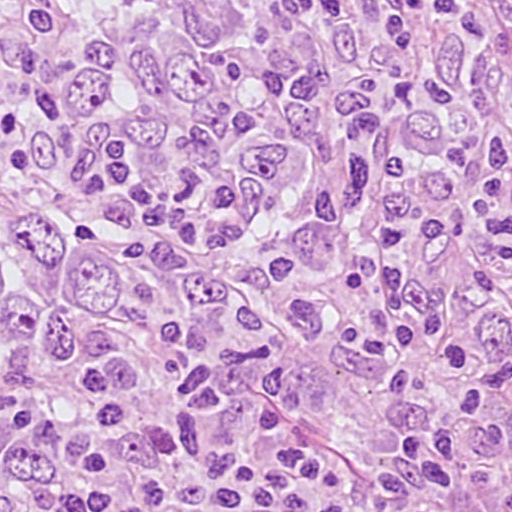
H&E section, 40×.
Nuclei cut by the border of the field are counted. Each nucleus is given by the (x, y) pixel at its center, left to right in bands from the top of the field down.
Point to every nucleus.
(27, 59), (40, 20), (99, 53), (198, 27), (215, 58), (260, 35), (279, 16), (282, 62), (289, 5), (305, 3)
(330, 5), (344, 42), (370, 9), (393, 24), (394, 3), (402, 39), (412, 2), (444, 5), (450, 59), (470, 23)
(501, 43), (505, 8), (7, 122), (45, 104), (46, 72), (87, 90), (146, 70), (187, 78), (211, 123), (222, 108)
(232, 70), (242, 122), (271, 82), (300, 119), (303, 87), (317, 71), (349, 101), (361, 123), (367, 84), (395, 72)
(401, 89), (423, 125), (436, 92), (458, 121), (477, 69), (478, 98), (493, 76), (19, 158), (43, 149), (82, 163)
(93, 184), (98, 133), (114, 148), (118, 171), (145, 131), (181, 141), (187, 176), (198, 135), (202, 155), (249, 187)
(263, 160), (322, 148), (357, 170), (379, 146), (393, 166), (437, 184), (456, 155), (471, 170), (491, 186), (496, 153)
(38, 238), (83, 231), (117, 214), (133, 249), (139, 194), (154, 215), (162, 195), (175, 216), (186, 232), (215, 240)
(223, 196), (230, 230), (247, 209), (268, 202), (305, 240), (324, 206), (351, 195), (389, 236), (396, 203), (416, 212)
(431, 227), (434, 247), (457, 229), (479, 206), (499, 225), (505, 251), (20, 315), (92, 286), (142, 291), (165, 256)
(203, 288), (247, 318), (254, 277), (279, 267), (304, 318), (353, 280), (366, 265), (378, 319), (391, 277), (394, 301)
(415, 294), (436, 296), (482, 279), (17, 378), (19, 357), (59, 336), (93, 380), (96, 343), (119, 373), (169, 331)
(170, 365), (182, 358), (193, 379), (195, 340), (236, 379), (241, 354), (271, 381), (348, 334), (357, 362), (373, 347)
(398, 380), (403, 334), (417, 383), (432, 323), (455, 354), (494, 335), (497, 376), (6, 401), (21, 418), (44, 432)
(76, 447), (109, 413), (159, 438), (186, 432), (203, 398), (239, 418), (268, 419), (289, 400), (299, 435), (405, 415)
(409, 446), (442, 441), (470, 401), (484, 440), (4, 504), (18, 463), (40, 466), (44, 499), (71, 502), (93, 462)
(97, 501), (136, 450), (151, 492), (192, 493), (220, 464), (227, 496), (243, 473), (262, 496), (275, 478), (288, 456)
(294, 502), (309, 468), (329, 478), (333, 508), (392, 482), (408, 471), (433, 472), (479, 477)
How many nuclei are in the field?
The field holds 178 nuclei.